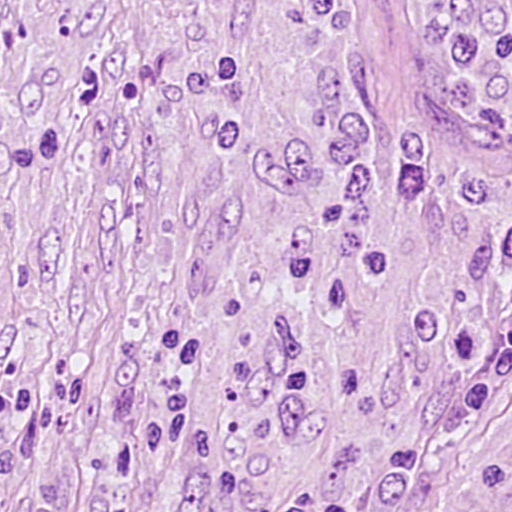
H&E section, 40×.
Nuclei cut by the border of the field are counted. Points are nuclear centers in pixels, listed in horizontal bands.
Nuclei:
(7, 37) (21, 30) (64, 30) (91, 18) (114, 63) (159, 62) (194, 30) (241, 16) (294, 14) (322, 5)
(340, 17) (434, 30) (462, 9) (464, 47) (493, 20) (504, 45) (30, 97) (49, 75) (89, 77) (101, 124)
(129, 90) (147, 74) (163, 108) (172, 92) (197, 81) (209, 125) (226, 67) (232, 90) (318, 116) (329, 91)
(353, 126) (365, 93) (459, 95) (491, 116) (496, 86) (4, 158) (22, 156) (48, 143) (103, 154) (120, 131)
(137, 181) (150, 157) (228, 133) (273, 173) (298, 159) (343, 149) (357, 181) (410, 181) (411, 145) (446, 130)
(474, 190) (483, 135) (8, 220) (48, 253) (107, 236) (190, 211) (205, 240) (229, 217) (301, 238) (331, 213)
(349, 242) (358, 214) (435, 219) (459, 225) (508, 243) (22, 275) (195, 276) (231, 306) (254, 275) (299, 266)
(336, 292) (375, 261) (459, 295) (479, 261) (6, 340) (9, 368) (60, 367) (126, 371) (129, 347) (170, 338)
(174, 382) (188, 350) (240, 370) (244, 338) (274, 356) (287, 336) (295, 381) (348, 380) (416, 381) (425, 323)
(463, 344) (504, 361) (509, 336) (1, 402) (22, 400) (28, 437) (45, 416) (59, 389) (62, 421) (74, 390)
(91, 412) (123, 403) (152, 434) (175, 425) (176, 401) (201, 442) (229, 393) (232, 426) (259, 385) (262, 428)
(290, 413) (311, 424) (366, 403) (389, 398) (438, 402) (454, 418) (476, 395) (6, 461) (24, 504) (48, 492)
(96, 463) (99, 504) (124, 460) (194, 493) (227, 482) (233, 450) (257, 464) (293, 509) (302, 500) (331, 484)
(333, 508) (345, 456) (391, 488) (403, 458) (417, 494) (492, 474)
The field holds 136 nuclei.